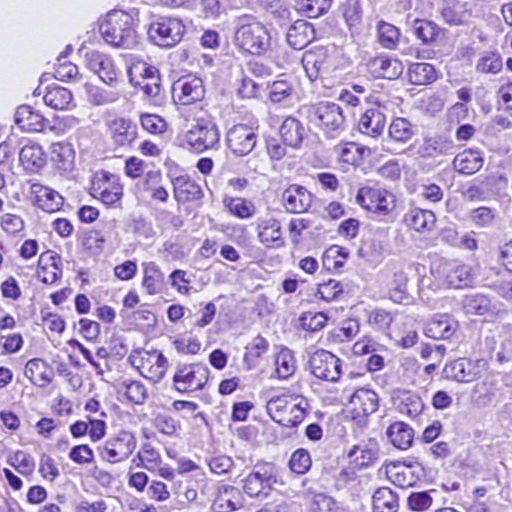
Tissue section, hematoxylin and eosin, high power.
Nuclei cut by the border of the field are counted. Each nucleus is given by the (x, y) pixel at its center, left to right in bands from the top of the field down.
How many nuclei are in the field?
The field holds 171 nuclei.
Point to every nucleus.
(116, 26), (166, 31), (173, 2), (209, 39), (253, 37), (300, 34), (312, 7), (313, 60), (352, 13), (387, 35)
(425, 30), (425, 53), (451, 15), (489, 62), (507, 13), (507, 42), (508, 63), (28, 119), (58, 98), (62, 123)
(66, 71), (99, 94), (102, 68), (144, 77), (153, 122), (187, 90), (247, 89), (258, 69), (280, 89), (329, 114)
(348, 97), (357, 87), (371, 122), (384, 67), (422, 73), (458, 111), (464, 93), (505, 96), (1, 181), (3, 150)
(32, 157), (62, 155), (106, 186), (123, 130), (133, 166), (149, 148), (185, 187), (203, 134), (205, 165), (238, 183)
(240, 139), (274, 148), (291, 131), (328, 179), (353, 153), (390, 169), (400, 129), (434, 145), (464, 131), (468, 161)
(11, 223), (29, 248), (46, 198), (63, 226), (87, 213), (94, 242), (160, 194), (208, 248), (228, 252), (240, 206)
(270, 233), (296, 198), (297, 225), (335, 209), (349, 228), (376, 199), (421, 219), (433, 192), (468, 241), (482, 215)
(506, 255), (10, 288), (49, 266), (60, 294), (81, 303), (83, 277), (106, 312), (125, 270), (131, 298), (144, 318)
(153, 279), (175, 311), (178, 280), (206, 314), (290, 285), (309, 265), (329, 289), (334, 257), (460, 276), (476, 304)
(5, 376), (7, 321), (14, 342), (38, 372), (53, 322), (88, 327), (101, 353), (118, 348), (149, 363), (187, 345)
(191, 377), (218, 359), (255, 351), (284, 363), (312, 320), (324, 365), (345, 330), (368, 345), (374, 362), (379, 320)
(410, 339), (424, 349), (430, 368), (439, 329), (441, 349), (464, 369), (10, 420), (45, 426), (63, 406), (79, 428)
(91, 405), (97, 429), (118, 447), (136, 391), (165, 423), (184, 404), (227, 385), (240, 410), (288, 408), (313, 431)
(362, 402), (400, 435), (406, 401), (431, 431), (440, 399), (12, 479), (21, 462), (36, 493), (48, 468), (50, 508)
(81, 453), (83, 506), (98, 506), (101, 476), (138, 480), (148, 456), (158, 491), (167, 473), (187, 466), (190, 494)
(220, 463), (227, 499), (258, 477), (299, 461), (323, 503), (364, 452), (384, 500), (404, 473), (419, 500), (439, 449)
(445, 509)